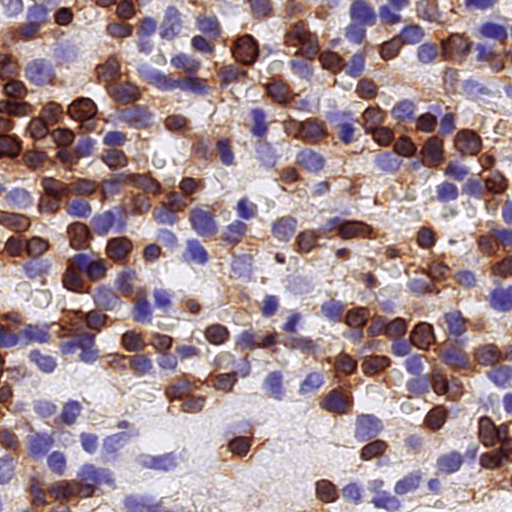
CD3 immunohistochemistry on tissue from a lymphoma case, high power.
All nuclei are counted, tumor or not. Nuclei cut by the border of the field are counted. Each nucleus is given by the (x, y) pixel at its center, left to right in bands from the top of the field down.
Positive:
(28, 30) (64, 15) (104, 2) (118, 30) (125, 8) (245, 49) (260, 7) (294, 8) (296, 34) (310, 47)
(331, 61) (390, 47) (456, 47) (5, 124) (8, 66) (14, 107) (15, 88) (50, 113) (82, 109) (107, 69)
(123, 92) (177, 124) (230, 74) (278, 89) (290, 125) (366, 88) (372, 117) (425, 122) (450, 81) (8, 146)
(34, 158) (37, 129) (52, 185) (63, 136) (65, 158) (82, 186) (110, 187) (112, 157) (144, 182) (190, 185)
(288, 175) (313, 130) (383, 136) (404, 146) (432, 152) (467, 142) (487, 161) (496, 182) (13, 246) (14, 220)
(36, 246) (51, 203) (78, 235) (118, 249) (135, 203) (151, 251) (175, 199) (306, 240) (354, 229) (426, 237)
(486, 245) (74, 280) (96, 270) (124, 284) (192, 304) (357, 316) (439, 270) (503, 267) (11, 320) (96, 320)
(132, 341) (161, 342) (216, 333) (225, 381) (270, 342) (345, 363) (375, 364) (377, 326) (396, 328) (422, 336)
(439, 380) (487, 354) (507, 352) (4, 393) (7, 439) (180, 387) (194, 403) (240, 445) (336, 401) (435, 417)
(455, 389) (486, 431) (503, 432) (507, 403) (36, 493) (64, 489) (325, 490) (372, 449) (494, 458)
Negative:
(13, 7) (36, 12) (147, 26) (169, 23) (181, 60) (200, 44) (209, 27) (354, 32) (362, 13) (387, 16)
(398, 3) (411, 33) (427, 52) (480, 3) (483, 52) (492, 31) (39, 71) (138, 115) (156, 76) (194, 85)
(258, 122) (301, 68) (355, 65) (403, 111) (435, 108) (446, 123) (85, 145) (114, 138) (224, 150) (265, 152)
(310, 159) (345, 131) (387, 161) (447, 191) (456, 170) (473, 189) (18, 197) (78, 208) (102, 222) (119, 219)
(164, 215) (166, 237) (196, 251) (202, 221) (234, 232) (246, 208) (284, 228) (503, 235) (506, 211) (36, 267)
(81, 260) (103, 297) (142, 312) (161, 299) (242, 264) (270, 305) (332, 309) (465, 278) (501, 298) (7, 339)
(36, 334) (42, 360) (81, 340) (89, 355) (140, 362) (167, 360) (186, 350) (241, 366) (248, 340) (291, 323)
(311, 382) (400, 347) (413, 364) (454, 322) (454, 356) (500, 376) (40, 444) (43, 407) (71, 411) (88, 441)
(115, 441) (274, 384) (366, 426) (413, 441) (418, 384) (5, 469) (57, 461) (89, 473) (106, 475) (141, 502)
(156, 461) (351, 491) (374, 484) (384, 500) (407, 483) (433, 484) (449, 461)
CD3-positive cells: 99 of 196 (51%)